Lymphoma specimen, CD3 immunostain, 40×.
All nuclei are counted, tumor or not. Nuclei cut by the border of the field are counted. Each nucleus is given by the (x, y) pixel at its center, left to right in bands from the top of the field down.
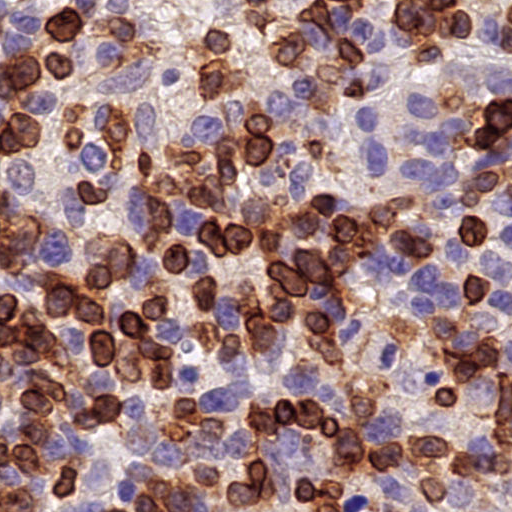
Positive:
(64, 24) (86, 6) (121, 29) (218, 41) (254, 2) (291, 48) (318, 16) (350, 52) (414, 17) (428, 53)
(441, 3) (460, 24) (506, 38) (21, 71) (58, 65) (69, 114) (211, 84) (258, 123) (328, 73) (354, 88)
(498, 115) (8, 141) (25, 128) (72, 138) (117, 131) (144, 163) (189, 157) (226, 172) (257, 149) (314, 147)
(483, 137) (486, 181) (8, 205) (25, 237) (89, 192) (96, 248) (159, 214) (201, 196) (212, 237) (237, 237)
(256, 210) (269, 241) (305, 225) (323, 203) (343, 228) (363, 245) (382, 216) (401, 241) (422, 239) (469, 198)
(472, 230) (5, 257) (6, 305) (58, 301) (88, 310) (97, 277) (121, 260) (154, 307) (176, 258) (204, 292)
(282, 311) (287, 278) (311, 267) (337, 259) (475, 288) (4, 369) (5, 335) (24, 356) (39, 337) (101, 347)
(128, 367) (130, 324) (152, 349) (160, 376) (205, 334) (224, 353) (232, 341) (260, 331) (317, 322) (326, 349)
(442, 327) (465, 370) (487, 352) (34, 431) (36, 402) (47, 385) (85, 419) (107, 406) (173, 431) (184, 408)
(211, 427) (261, 420) (284, 412) (308, 413) (330, 426) (347, 447) (361, 406) (429, 446) (445, 395) (503, 398)
(3, 455) (24, 458) (65, 482) (144, 504) (156, 487) (179, 500) (204, 474) (236, 494) (304, 490) (330, 489)
(385, 457) (432, 489) (461, 464) (484, 463) (501, 463)
55% of the counted nuclei are positive (115 positive).